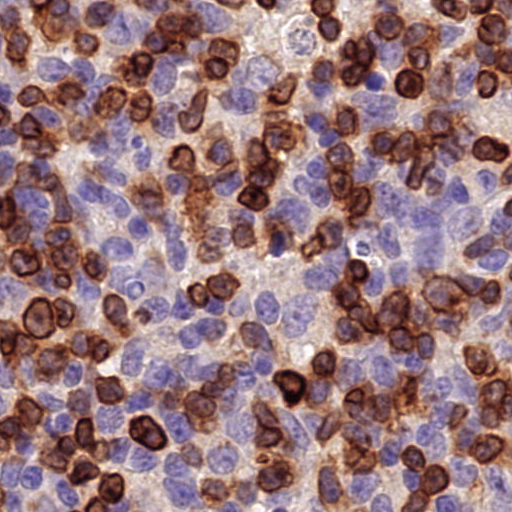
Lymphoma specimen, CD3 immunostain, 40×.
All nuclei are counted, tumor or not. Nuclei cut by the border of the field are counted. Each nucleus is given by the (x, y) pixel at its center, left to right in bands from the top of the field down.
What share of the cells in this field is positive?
54%: 138 of 257.
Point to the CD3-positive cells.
(9, 17), (17, 44), (39, 3), (58, 6), (85, 43), (98, 13), (141, 63), (155, 4), (155, 42), (168, 23)
(191, 24), (224, 49), (231, 3), (266, 2), (321, 7), (329, 28), (347, 48), (363, 51), (389, 25), (414, 33)
(418, 56), (451, 8), (480, 5), (483, 52), (492, 29), (504, 61), (3, 114), (27, 127), (29, 95), (69, 92)
(111, 102), (140, 107), (194, 112), (216, 67), (283, 91), (323, 69), (346, 121), (352, 74), (408, 83), (439, 123)
(441, 80), (486, 83), (26, 172), (41, 145), (48, 180), (79, 131), (182, 158), (219, 151), (224, 171), (256, 155)
(260, 177), (278, 139), (339, 155), (339, 182), (377, 149), (403, 146), (420, 164), (434, 182), (451, 151), (489, 148)
(6, 211), (18, 233), (56, 236), (60, 205), (150, 203), (208, 253), (218, 236), (243, 235), (252, 198), (323, 237)
(358, 200), (479, 246), (508, 207), (23, 263), (39, 318), (62, 281), (63, 311), (65, 256), (94, 265), (113, 308)
(197, 294), (223, 284), (345, 293), (357, 268), (364, 316), (394, 308), (418, 311), (443, 292), (473, 283), (491, 293)
(6, 335), (24, 344), (51, 359), (79, 344), (99, 348), (225, 373), (254, 334), (322, 363), (346, 329), (400, 339)
(424, 345), (474, 358), (10, 425), (30, 410), (67, 446), (79, 401), (83, 431), (108, 389), (146, 432), (171, 399)
(199, 404), (211, 388), (262, 411), (268, 436), (290, 385), (329, 426), (354, 395), (354, 435), (366, 423), (382, 407)
(458, 415), (488, 447), (490, 416), (495, 391), (53, 458), (83, 472), (95, 505), (99, 451), (111, 487), (191, 454)
(214, 490), (245, 492), (270, 478), (328, 484), (360, 460), (412, 458), (415, 502), (435, 479)
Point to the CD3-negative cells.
(117, 31), (214, 17), (301, 41), (373, 37), (391, 55), (448, 33), (5, 92), (46, 116), (52, 68), (82, 70)
(87, 102), (120, 127), (162, 76), (164, 118), (251, 83), (317, 122), (318, 86), (373, 81), (375, 103), (466, 78)
(4, 166), (6, 136), (42, 166), (93, 190), (98, 143), (111, 172), (136, 142), (141, 159), (176, 183), (229, 185)
(301, 184), (317, 166), (327, 138), (364, 172), (458, 191), (486, 179), (506, 175), (29, 197), (37, 219), (116, 247)
(119, 206), (137, 227), (170, 224), (175, 253), (277, 243), (294, 212), (320, 196), (362, 248), (382, 198), (389, 240)
(426, 217), (430, 250), (463, 222), (500, 221), (11, 292), (45, 281), (87, 288), (119, 276), (134, 290), (155, 307)
(181, 306), (215, 306), (266, 307), (298, 314), (318, 277), (336, 258), (373, 283), (398, 273), (493, 260), (4, 374)
(72, 373), (133, 355), (156, 373), (176, 380), (188, 336), (198, 368), (210, 326), (244, 374), (261, 363), (349, 372)
(384, 370), (412, 363), (426, 383), (447, 325), (489, 323), (23, 442), (49, 401), (63, 421), (109, 418), (138, 401)
(177, 425), (240, 425), (292, 428), (310, 420), (320, 390), (423, 434), (436, 417), (436, 447), (442, 386), (466, 384)
(468, 434), (11, 470), (12, 499), (31, 476), (66, 493), (118, 449), (118, 506), (143, 460), (174, 465), (179, 492)
(222, 458), (230, 507), (363, 487), (381, 503), (387, 456), (410, 480), (446, 504), (462, 471), (495, 477)